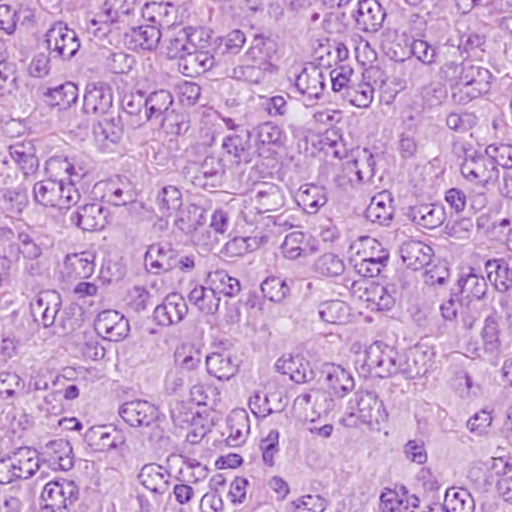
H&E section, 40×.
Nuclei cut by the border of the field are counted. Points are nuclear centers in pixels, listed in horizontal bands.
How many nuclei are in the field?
The field holds 134 nuclei.
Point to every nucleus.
(7, 18) (51, 5) (61, 40) (120, 63) (143, 37) (159, 12) (192, 37) (195, 63) (229, 42) (330, 51)
(364, 52) (369, 14) (396, 44) (413, 1) (417, 25) (423, 51) (464, 4) (472, 40) (40, 64) (61, 95)
(97, 98) (133, 101) (158, 102) (177, 121) (187, 93) (249, 72) (275, 106) (311, 81) (328, 115) (340, 76)
(363, 94) (374, 73) (390, 88) (433, 94) (450, 70) (462, 120) (471, 84) (13, 128) (23, 156) (58, 167)
(111, 128) (115, 189) (206, 172) (233, 144) (268, 133) (331, 142) (359, 164) (407, 147) (478, 168) (500, 153)
(14, 198) (28, 246) (56, 193) (90, 217) (171, 197) (191, 218) (219, 220) (243, 245) (265, 196) (292, 245)
(311, 196) (366, 255) (381, 207) (415, 253) (426, 214) (455, 198) (460, 227) (45, 306) (69, 319) (79, 264)
(85, 288) (111, 270) (137, 297) (160, 257) (170, 308) (187, 262) (204, 298) (222, 282) (274, 288) (329, 264)
(335, 311) (371, 294) (437, 272) (449, 310) (469, 288) (498, 273) (6, 348) (10, 382) (45, 378) (68, 373)
(93, 349) (111, 325) (187, 356) (220, 366) (295, 366) (336, 378) (382, 359) (418, 360) (490, 334) (507, 370)
(53, 404) (69, 422) (71, 391) (101, 435) (139, 413) (201, 428) (204, 397) (237, 426) (259, 403) (270, 446)
(311, 405) (325, 430) (351, 419) (371, 409) (479, 422) (508, 418) (19, 464) (58, 455) (59, 493) (154, 477)
(183, 492) (186, 468) (211, 503) (217, 482) (229, 460) (238, 488) (278, 486) (310, 502) (397, 498) (415, 450)
(436, 507) (459, 499) (502, 464) (505, 489)